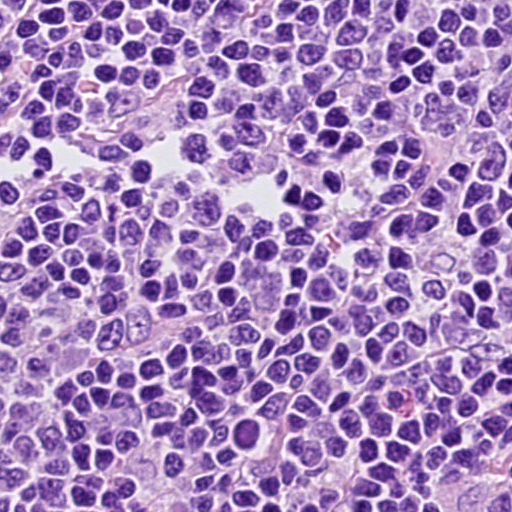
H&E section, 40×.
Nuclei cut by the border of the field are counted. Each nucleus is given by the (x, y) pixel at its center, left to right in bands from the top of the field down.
The field holds 384 nuclei.
Nuclei:
(4, 60), (14, 3), (26, 27), (35, 47), (50, 1), (52, 15), (55, 58), (56, 32), (72, 62), (75, 50)
(79, 10), (93, 31), (93, 49), (97, 2), (112, 9), (113, 34), (133, 49), (135, 26), (139, 3), (149, 39)
(157, 22), (162, 1), (162, 56), (171, 35), (180, 5), (190, 47), (199, 6), (210, 40), (229, 6), (236, 49)
(259, 51), (262, 22), (280, 53), (284, 32), (286, 7), (306, 31), (308, 15), (310, 53), (333, 14), (343, 2)
(348, 58), (352, 32), (360, 6), (375, 56), (382, 24), (385, 3), (394, 54), (400, 9), (412, 55), (428, 37)
(445, 51), (448, 21), (459, 54), (467, 35), (468, 12), (492, 38), (502, 11), (504, 25), (504, 62), (2, 105)
(13, 90), (32, 109), (34, 75), (42, 126), (43, 69), (47, 89), (64, 96), (67, 122), (69, 78), (77, 105)
(88, 86), (97, 109), (105, 72), (111, 96), (124, 104), (129, 75), (150, 78), (180, 118), (197, 110), (201, 87)
(217, 65), (225, 104), (245, 112), (251, 73), (271, 103), (286, 114), (296, 98), (309, 121), (316, 78), (325, 98)
(335, 118), (345, 78), (361, 103), (365, 125), (372, 73), (372, 90), (381, 110), (399, 84), (417, 108), (423, 72)
(432, 106), (446, 87), (454, 113), (459, 74), (467, 94), (472, 69), (483, 119), (497, 100), (4, 142), (19, 146)
(37, 171), (43, 157), (72, 190), (111, 152), (112, 182), (131, 141), (141, 170), (182, 191), (193, 175), (197, 148)
(226, 140), (240, 160), (249, 133), (282, 176), (297, 142), (312, 157), (328, 136), (331, 181), (349, 141), (381, 166)
(388, 146), (401, 168), (411, 147), (418, 177), (444, 183), (445, 129), (459, 171), (477, 140), (492, 161), (509, 181)
(7, 192), (12, 247), (26, 229), (39, 252), (48, 194), (48, 213), (51, 231), (70, 233), (91, 211), (92, 243)
(110, 233), (112, 208), (129, 232), (131, 196), (142, 211), (159, 229), (170, 208), (185, 255), (187, 235), (206, 210)
(233, 227), (244, 244), (262, 228), (265, 249), (284, 220), (292, 254), (293, 194), (298, 236), (310, 220), (311, 200)
(360, 228), (363, 192), (376, 209), (396, 194), (401, 224), (425, 221), (431, 197), (465, 225), (473, 194), (486, 214)
(489, 236), (504, 200), (509, 220), (1, 306), (11, 271), (16, 312), (34, 285), (47, 310), (52, 296), (55, 269)
(71, 292), (72, 256), (80, 275), (94, 260), (108, 302), (112, 262), (112, 281), (151, 266), (151, 289), (170, 285)
(172, 309), (188, 277), (201, 300), (224, 272), (227, 296), (239, 308), (252, 272), (272, 282), (291, 298), (298, 277)
(318, 257), (319, 311), (321, 289), (337, 275), (357, 290), (357, 310), (367, 257), (370, 294), (397, 281), (397, 305)
(399, 257), (434, 288), (443, 261), (464, 276), (466, 302), (482, 289), (485, 316), (486, 262), (505, 297), (509, 265)
(6, 361), (12, 336), (35, 364), (45, 331), (50, 348), (67, 338), (85, 377), (86, 328), (103, 371), (110, 335)
(124, 364), (126, 379), (137, 325), (150, 368), (165, 344), (176, 356), (179, 375), (192, 333), (199, 349), (204, 376)
(212, 355), (213, 320), (224, 350), (227, 371), (234, 336), (242, 356), (248, 333), (250, 374), (265, 348), (279, 370)
(286, 320), (291, 345), (295, 381), (306, 363), (320, 336), (336, 322), (339, 354), (357, 372), (363, 324), (373, 349)
(377, 381), (388, 332), (397, 353), (414, 332), (414, 371), (434, 322), (443, 363), (447, 383), (464, 339), (470, 367)
(484, 382), (505, 364), (12, 429), (18, 409), (24, 388), (25, 447), (49, 436), (66, 391), (74, 429), (81, 403)
(99, 395), (99, 422), (106, 437), (122, 400), (126, 440), (132, 415), (151, 392), (161, 409), (162, 429), (177, 437)
(188, 417), (194, 389), (197, 438), (210, 402), (220, 432), (233, 384), (245, 433), (260, 390), (274, 406), (296, 421)
(296, 445), (303, 403), (321, 388), (322, 429), (335, 445), (339, 400), (350, 424), (368, 405), (381, 424), (394, 398)
(409, 430), (421, 392), (430, 423), (444, 404), (447, 421), (452, 436), (468, 404), (478, 434), (485, 445), (494, 425)
(504, 385), (506, 409), (506, 436), (3, 504), (4, 456), (13, 476), (19, 508), (28, 494), (37, 507), (50, 488)
(58, 466), (59, 499), (82, 455), (82, 495), (89, 479), (103, 458), (108, 499), (116, 508), (123, 486), (135, 506)
(172, 463), (203, 502), (204, 483), (207, 462), (225, 455), (225, 479), (225, 507), (245, 497), (263, 467), (269, 485)
(270, 508), (287, 472), (302, 481), (309, 508), (311, 452), (313, 472), (327, 496), (362, 506), (365, 487), (368, 449)
(382, 471), (387, 506), (396, 450), (397, 489), (408, 504), (416, 461), (421, 477), (422, 490), (430, 507), (436, 456)
(450, 476), (463, 457), (473, 496), (501, 503)